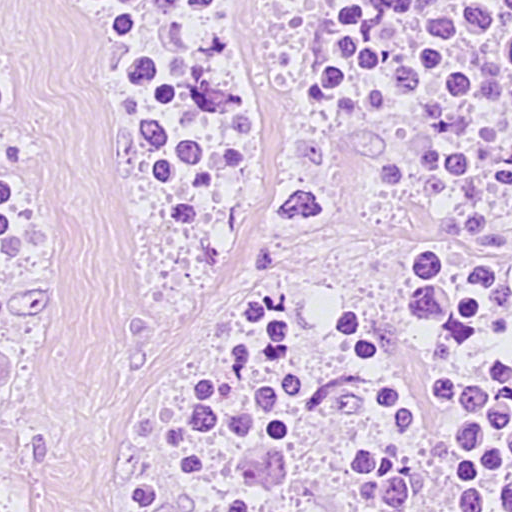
H&E section, 40×.
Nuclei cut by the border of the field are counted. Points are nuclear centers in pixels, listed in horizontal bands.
Nuclei:
(116, 54), (122, 24), (164, 3), (175, 34), (198, 4), (213, 46), (283, 58), (293, 22), (317, 58), (321, 29)
(346, 45), (349, 14), (367, 58), (369, 24), (380, 3), (401, 5), (429, 57), (440, 26), (477, 17), (129, 106)
(141, 70), (164, 93), (177, 65), (196, 72), (213, 97), (240, 122), (315, 92), (330, 76), (345, 104), (375, 98)
(405, 77), (432, 109), (450, 125), (457, 84), (489, 88), (490, 67), (4, 191), (12, 153), (125, 152), (153, 132)
(161, 170), (188, 151), (201, 179), (232, 157), (309, 150), (367, 142), (390, 173), (429, 159), (432, 186), (455, 163)
(471, 191), (487, 133), (503, 176), (3, 224), (10, 245), (36, 235), (183, 212), (209, 254), (300, 204), (450, 226)
(474, 223), (491, 240), (28, 301), (254, 310), (262, 258), (424, 302), (426, 265), (467, 306), (482, 275), (502, 294)
(4, 368), (136, 324), (136, 359), (240, 353), (275, 350), (276, 329), (291, 383), (347, 322), (364, 348), (440, 351)
(457, 328), (499, 325), (499, 371), (38, 446), (143, 427), (173, 437), (202, 418), (203, 389), (223, 389), (240, 423)
(265, 398), (276, 429), (331, 388), (349, 402), (386, 396), (402, 417), (442, 388), (468, 434), (472, 398), (497, 417)
(503, 393), (125, 460), (143, 494), (185, 504), (190, 463), (237, 506), (263, 469), (363, 462), (367, 489), (383, 466)
(393, 490), (416, 482), (466, 469), (470, 500), (491, 458), (506, 497)
The field holds 116 nuclei.